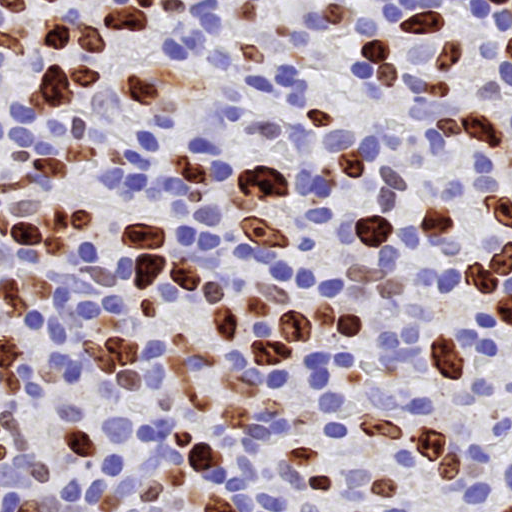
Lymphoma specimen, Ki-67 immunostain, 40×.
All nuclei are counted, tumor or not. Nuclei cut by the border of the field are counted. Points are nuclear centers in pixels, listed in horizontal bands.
Positive:
(10, 43) (12, 4) (56, 35) (90, 39) (126, 18) (144, 2) (172, 6) (247, 11) (251, 52) (282, 30)
(332, 13) (375, 50) (422, 22) (448, 54) (498, 1) (508, 49) (36, 100) (54, 85) (77, 126) (83, 75)
(141, 89) (318, 117) (386, 74) (437, 88) (449, 127) (15, 184) (19, 155) (50, 166) (79, 152) (115, 156)
(180, 161) (194, 173) (262, 128) (262, 180) (329, 173) (351, 163) (392, 177) (481, 129) (3, 224) (25, 207)
(25, 233) (54, 244) (56, 218) (81, 217) (144, 235) (195, 196) (244, 203) (262, 232) (372, 229) (386, 199)
(436, 220) (503, 211) (10, 288) (16, 307) (38, 287) (100, 275) (147, 268) (147, 307) (185, 273) (213, 291)
(257, 306) (271, 291) (324, 314) (364, 273) (391, 287) (481, 278) (501, 261) (504, 309) (8, 351) (9, 381)
(49, 373) (98, 355) (123, 349) (128, 378) (181, 342) (187, 383) (224, 321) (268, 352) (294, 326) (349, 324)
(354, 375) (446, 355) (13, 430) (79, 442) (165, 403) (182, 437) (235, 416) (239, 385) (272, 406) (379, 426)
(430, 442) (2, 452) (28, 506) (40, 473) (108, 502) (151, 490) (173, 475) (195, 495) (204, 456) (217, 504)
(301, 454) (319, 482) (384, 487) (449, 465)
Ki-67-positive nuclei: 104 (43% of all counted)